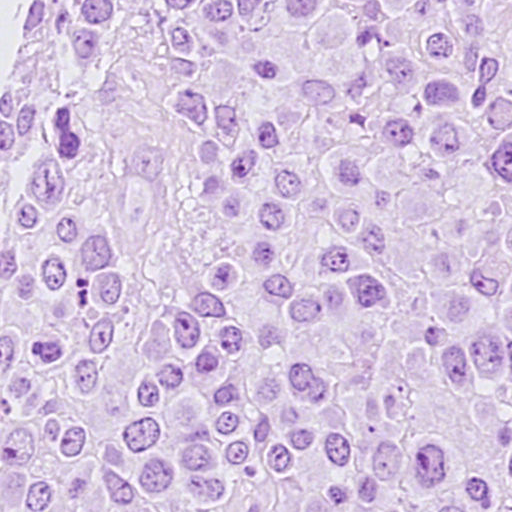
H&E section, 40×.
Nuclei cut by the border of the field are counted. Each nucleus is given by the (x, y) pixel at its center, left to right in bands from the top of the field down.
Nuclei:
(34, 14); (60, 18); (83, 42); (96, 9); (177, 2); (178, 35); (219, 9); (244, 6); (299, 6); (363, 37)
(438, 44); (471, 57); (472, 24); (4, 105); (24, 118); (62, 116); (182, 65); (191, 105); (223, 115); (264, 68)
(318, 90); (356, 118); (397, 67); (439, 91); (478, 95); (487, 69); (499, 112); (5, 134); (47, 181); (68, 144)
(147, 161); (208, 149); (210, 185); (242, 163); (266, 134); (286, 182); (348, 172); (397, 131); (444, 139); (502, 159)
(26, 215); (65, 229); (95, 251); (230, 206); (263, 251); (271, 215); (347, 218); (374, 238); (382, 197); (6, 264)
(25, 283); (53, 273); (81, 281); (81, 295); (110, 288); (206, 304); (220, 276); (277, 285); (303, 309); (333, 296)
(334, 257); (366, 289); (482, 282); (5, 352); (46, 350); (85, 374); (100, 335); (169, 375); (185, 328); (205, 361)
(229, 338); (299, 375); (432, 334); (454, 363); (485, 350); (17, 446); (50, 406); (51, 428); (72, 440); (141, 433)
(147, 393); (224, 393); (226, 422); (260, 427); (268, 388); (301, 438); (316, 389); (504, 435); (37, 496); (75, 487)
(117, 487); (154, 475); (196, 456); (207, 486); (236, 451); (277, 456); (335, 493); (336, 448); (367, 489); (386, 460)
(429, 464); (476, 488)
The field holds 102 nuclei.